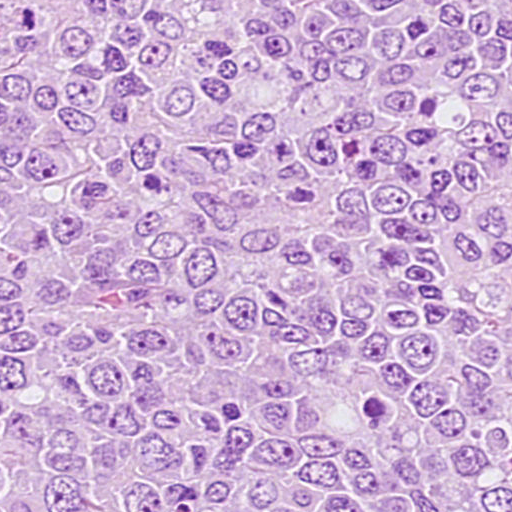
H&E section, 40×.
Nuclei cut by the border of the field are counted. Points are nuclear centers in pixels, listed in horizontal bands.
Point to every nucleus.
(25, 43); (27, 19); (75, 41); (95, 5); (113, 58); (127, 7); (128, 33); (154, 53); (164, 23); (218, 48)
(247, 60); (256, 26); (277, 45); (283, 17); (311, 49); (313, 25); (344, 8); (344, 39); (382, 3); (391, 43)
(416, 28); (425, 49); (433, 1); (450, 15); (457, 39); (480, 23); (492, 49); (504, 28); (2, 113); (17, 86)
(45, 97); (76, 119); (80, 91); (88, 70); (119, 112); (131, 85); (179, 101); (215, 88); (226, 68); (226, 125)
(257, 125); (321, 70); (344, 122); (351, 67); (363, 118); (396, 74); (400, 100); (427, 106); (457, 65); (479, 86)
(504, 123); (4, 173); (11, 155); (40, 164); (95, 189); (117, 165); (144, 151); (151, 180); (213, 156); (245, 149)
(282, 150); (293, 171); (321, 146); (350, 148); (366, 168); (388, 149); (408, 173); (420, 135); (440, 179); (465, 174)
(476, 135); (498, 150); (40, 239); (66, 227); (148, 223); (167, 244); (216, 209); (259, 239); (294, 252); (301, 194)
(322, 241); (352, 200); (389, 198); (403, 230); (422, 210); (450, 210); (467, 247); (493, 221); (500, 251); (8, 289)
(10, 316); (19, 270); (52, 291); (100, 265); (111, 299); (134, 293); (144, 270); (174, 299); (200, 266); (208, 300)
(240, 312); (271, 316); (274, 298); (296, 281); (322, 319); (340, 262); (356, 307); (393, 257); (403, 317); (418, 273)
(429, 257); (430, 291); (435, 312); (11, 372); (18, 340); (52, 327); (79, 341); (103, 334); (106, 378); (142, 372)
(146, 341); (194, 353); (222, 345); (291, 332); (308, 360); (352, 327); (375, 347); (394, 374); (417, 349); (475, 377)
(488, 355); (63, 439); (70, 384); (96, 412); (124, 420); (148, 396); (166, 419); (210, 422); (231, 410); (275, 415)
(278, 387); (306, 418); (320, 445); (373, 407); (428, 397); (449, 421); (475, 403); (19, 506); (62, 494); (64, 460)
(104, 454); (141, 499); (158, 451); (178, 493); (182, 508); (198, 457); (217, 491); (231, 448); (263, 493); (273, 452)
(301, 497); (319, 472); (338, 505); (356, 458); (366, 481); (406, 471); (422, 501); (468, 460); (497, 499)
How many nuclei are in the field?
The field holds 169 nuclei.